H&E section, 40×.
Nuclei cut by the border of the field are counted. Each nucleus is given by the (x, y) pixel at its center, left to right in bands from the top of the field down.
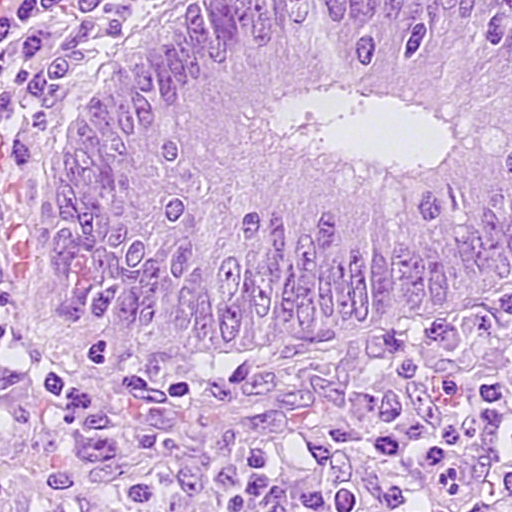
Nuclei:
(3, 27) (25, 9) (31, 45) (49, 3) (79, 35) (81, 55) (88, 4) (114, 28) (186, 53) (203, 34)
(222, 19) (242, 11) (262, 27) (297, 10) (336, 8) (362, 11) (365, 49) (392, 9) (415, 39) (433, 14)
(448, 4) (465, 7) (496, 27) (6, 104) (21, 76) (37, 85) (39, 120) (53, 95) (57, 68) (125, 122)
(142, 77) (142, 110) (162, 76) (175, 64) (20, 152) (72, 168) (90, 150) (106, 129) (169, 150) (508, 162)
(11, 229) (21, 248) (63, 252) (66, 200) (86, 241) (88, 211) (102, 226) (117, 235) (135, 253) (174, 209)
(251, 224) (277, 235) (305, 252) (325, 231) (429, 206) (478, 251) (4, 297) (20, 268) (74, 304) (99, 259)
(99, 304) (113, 265) (127, 305) (129, 275) (148, 289) (180, 259) (183, 309) (203, 315) (228, 277) (262, 288)
(288, 297) (305, 303) (325, 288) (343, 298) (358, 284) (380, 284) (416, 278) (505, 302) (2, 330) (9, 377)
(53, 383) (97, 352) (133, 381) (230, 322) (254, 380) (322, 335) (392, 341) (406, 368) (438, 330) (445, 366)
(19, 413) (69, 417) (77, 399) (97, 421) (134, 408) (147, 440) (148, 394) (160, 419) (178, 389) (218, 388)
(227, 440) (270, 420) (301, 415) (333, 392) (339, 435) (361, 404) (386, 444) (389, 407) (414, 431) (423, 403)
(449, 387) (450, 435) (490, 392) (491, 417) (59, 481) (93, 448) (108, 471) (139, 493) (191, 479) (227, 475)
(235, 503) (256, 458) (256, 484) (274, 495) (312, 499) (318, 452) (340, 466) (344, 500) (372, 485) (393, 496)
(434, 455) (442, 478) (451, 473) (453, 489) (480, 468) (480, 506) (508, 481)
The field holds 137 nuclei.